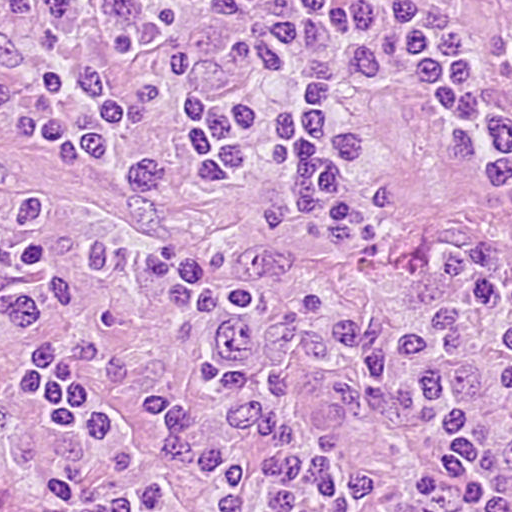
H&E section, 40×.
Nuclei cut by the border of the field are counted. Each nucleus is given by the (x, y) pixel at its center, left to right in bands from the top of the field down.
The field holds 166 nuclei.
Nuclei:
(8, 52), (18, 5), (48, 38), (57, 6), (121, 9), (122, 42), (148, 32), (166, 15), (179, 62), (211, 37)
(223, 5), (238, 51), (259, 28), (267, 55), (279, 5), (283, 30), (309, 32), (312, 3), (339, 19), (362, 14)
(366, 60), (390, 42), (403, 10), (415, 41), (436, 17), (450, 43), (496, 44), (3, 93), (25, 125), (41, 103)
(51, 80), (86, 120), (89, 81), (110, 109), (135, 112), (146, 92), (193, 107), (207, 75), (217, 121), (243, 115)
(284, 125), (312, 122), (315, 93), (316, 69), (429, 69), (445, 96), (459, 70), (467, 103), (496, 99), (506, 69)
(53, 128), (67, 152), (92, 144), (144, 174), (198, 140), (210, 170), (230, 154), (279, 153), (302, 147), (304, 186)
(308, 166), (327, 180), (347, 144), (462, 141), (498, 170), (501, 131), (28, 210), (31, 253), (62, 244), (96, 254)
(141, 208), (167, 251), (273, 215), (305, 202), (313, 230), (337, 232), (338, 211), (355, 216), (367, 233), (369, 249)
(380, 196), (454, 236), (480, 253), (22, 311), (59, 290), (107, 317), (120, 258), (159, 268), (179, 295), (190, 269)
(206, 299), (217, 259), (240, 297), (261, 305), (288, 317), (309, 301), (433, 287), (444, 316), (453, 263), (485, 291)
(29, 380), (44, 355), (61, 370), (84, 350), (115, 369), (154, 368), (183, 332), (207, 370), (232, 379), (234, 340)
(279, 336), (312, 342), (346, 332), (372, 330), (374, 361), (410, 343), (429, 383), (452, 339), (466, 381), (507, 376)
(508, 337), (22, 447), (53, 392), (62, 415), (67, 445), (75, 394), (99, 424), (154, 404), (176, 419), (245, 414)
(267, 421), (276, 385), (281, 435), (328, 441), (347, 395), (372, 391), (403, 398), (425, 413), (452, 420), (463, 447)
(479, 432), (59, 488), (72, 473), (88, 494), (120, 505), (121, 460), (151, 495), (178, 448), (210, 458), (231, 503)
(234, 474), (272, 464), (281, 500), (291, 466), (316, 468), (326, 485), (338, 505), (358, 484), (424, 485), (450, 498)
(451, 465), (472, 491), (487, 459), (496, 504), (498, 483), (508, 453)